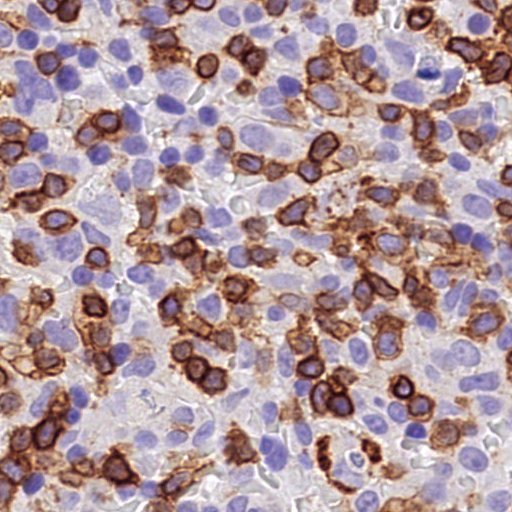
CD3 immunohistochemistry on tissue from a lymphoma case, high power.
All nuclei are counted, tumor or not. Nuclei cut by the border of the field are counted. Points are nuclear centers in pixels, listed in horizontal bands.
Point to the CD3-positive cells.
(47, 63) (49, 4) (68, 9) (166, 38) (178, 4) (202, 3) (238, 44) (254, 59) (275, 6) (366, 6)
(419, 18) (465, 48) (487, 4) (506, 17) (508, 40) (9, 126) (107, 121) (206, 64) (318, 67) (361, 74)
(375, 83) (390, 111) (422, 125) (498, 67) (10, 151) (53, 184) (86, 134) (225, 137) (249, 163) (274, 170)
(309, 170) (323, 146) (468, 140) (507, 174) (55, 220) (137, 236) (146, 210) (149, 252) (183, 248) (191, 217)
(258, 255) (294, 211) (378, 193) (426, 192) (436, 236) (505, 208) (93, 305) (97, 257) (169, 306) (193, 263)
(234, 287) (329, 302) (362, 294) (381, 285) (410, 286) (2, 375) (34, 337) (45, 358) (101, 335) (103, 362)
(181, 350) (195, 324) (196, 368) (213, 379) (223, 339) (310, 367) (345, 376) (8, 401) (20, 439) (44, 434)
(59, 405) (240, 445) (320, 396) (340, 403) (403, 386) (419, 405) (446, 434) (3, 489) (12, 470) (71, 477)
(84, 466) (117, 469) (176, 481) (371, 449)
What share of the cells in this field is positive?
40% (84 positive).